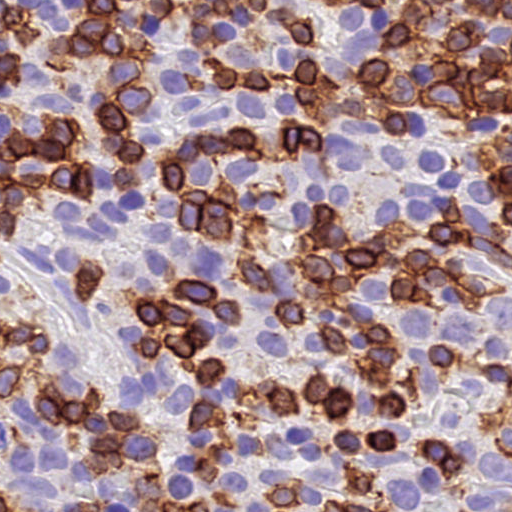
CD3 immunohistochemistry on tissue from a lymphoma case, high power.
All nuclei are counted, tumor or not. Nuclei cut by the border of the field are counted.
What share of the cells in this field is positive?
About 46%, of roughly 250 counted.